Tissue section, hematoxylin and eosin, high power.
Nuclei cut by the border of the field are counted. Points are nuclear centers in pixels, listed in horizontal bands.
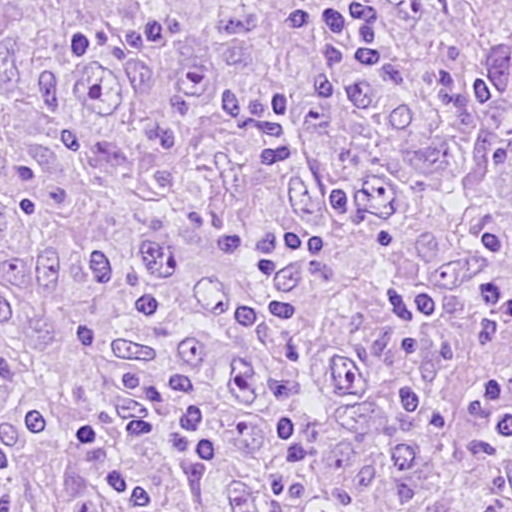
Nuclei:
(79, 43) (100, 37) (118, 52) (133, 38) (152, 29) (172, 24) (236, 23) (296, 17) (331, 55) (333, 19)
(361, 11) (365, 54) (366, 32) (408, 7) (7, 64) (47, 88) (97, 88) (137, 71) (179, 103) (192, 79)
(229, 102) (255, 107) (269, 127) (278, 103) (315, 119) (322, 84) (358, 93) (391, 72) (400, 116) (443, 95)
(445, 78) (460, 100) (465, 121) (480, 90) (493, 117) (498, 65) (25, 172) (44, 157) (69, 139) (110, 152)
(152, 131) (162, 177) (166, 139) (226, 172) (273, 154) (499, 154) (2, 226) (26, 205) (57, 194) (194, 216)
(216, 220) (229, 242) (266, 243) (292, 239) (302, 201) (314, 243) (337, 197) (375, 197) (384, 238) (427, 246)
(490, 241) (4, 309) (15, 271) (47, 268) (99, 266) (132, 279) (146, 303) (157, 258) (210, 294) (244, 315)
(265, 265) (281, 309) (287, 277) (320, 270) (398, 305) (424, 303) (448, 303) (456, 271) (489, 292) (509, 306)
(4, 369) (38, 331) (84, 333) (131, 349) (131, 380) (180, 382) (191, 350) (241, 381) (263, 332) (291, 349)
(346, 376) (356, 321) (359, 350) (381, 341) (408, 344) (427, 369) (445, 349) (486, 329) (7, 433) (34, 421)
(78, 393) (85, 433) (104, 417) (130, 408) (137, 427) (152, 393) (179, 440) (190, 417) (248, 436) (282, 388)
(284, 428) (310, 431) (356, 416) (404, 421) (408, 398) (437, 419) (474, 406) (479, 446) (492, 388) (505, 424)
(2, 459) (4, 502) (73, 483) (84, 506) (95, 453) (115, 480) (139, 496) (193, 475) (205, 448) (241, 497)
(274, 506) (276, 486) (294, 452) (295, 489) (339, 455) (341, 495) (363, 476) (403, 455) (404, 492) (489, 508)
(499, 482) (508, 471)
The field holds 142 nuclei.